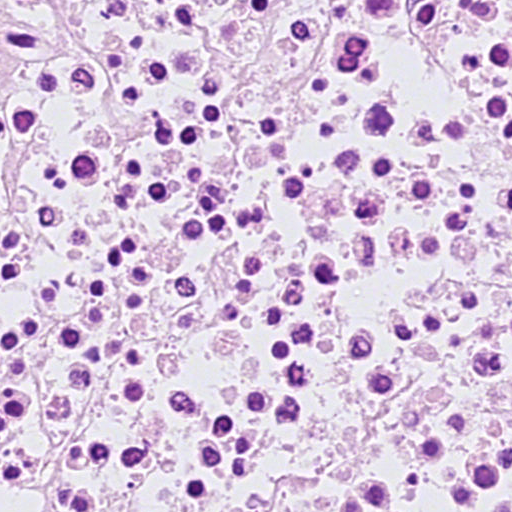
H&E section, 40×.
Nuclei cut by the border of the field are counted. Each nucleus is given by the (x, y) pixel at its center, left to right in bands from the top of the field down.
Nuclei:
(21, 40); (113, 59); (116, 7); (136, 41); (182, 61); (183, 16); (258, 4); (298, 29); (338, 10); (347, 62)
(355, 45); (377, 5); (410, 4); (425, 12); (463, 3); (469, 61); (479, 7); (498, 54); (1, 125); (23, 120)
(47, 81); (82, 77); (130, 92); (154, 113); (157, 70); (188, 105); (209, 86); (210, 113); (268, 125); (318, 84)
(342, 98); (367, 73); (376, 120); (496, 106); (50, 172); (59, 182); (82, 166); (128, 190); (132, 166); (157, 190)
(162, 131); (187, 134); (194, 173); (275, 148); (293, 186); (306, 171); (326, 129); (346, 160); (381, 166); (420, 188)
(425, 131); (454, 129); (466, 189); (508, 129); (10, 239); (45, 215); (77, 236); (119, 200); (128, 245); (192, 228)
(205, 202); (214, 192); (216, 222); (242, 217); (256, 213); (316, 230); (332, 205); (365, 208); (367, 247); (399, 239)
(429, 244); (454, 221); (462, 248); (467, 209); (509, 198); (7, 271); (48, 294); (95, 314); (96, 287); (114, 257)
(133, 300); (139, 273); (185, 286); (185, 319); (229, 311); (243, 285); (252, 265); (273, 315); (293, 292); (294, 270)
(324, 273); (469, 299); (9, 340); (16, 366); (30, 327); (69, 336); (79, 376); (92, 354); (115, 346); (131, 355)
(167, 363); (226, 340); (246, 322); (251, 367); (279, 348); (295, 373); (302, 333); (324, 345); (360, 347); (379, 382)
(402, 331); (425, 351); (430, 323); (455, 339); (486, 362); (487, 330); (1, 423); (7, 392); (13, 407); (58, 407)
(133, 390); (182, 402); (221, 425); (228, 394); (241, 445); (254, 400); (287, 410); (409, 418); (429, 447); (434, 393)
(456, 421); (493, 428); (11, 471); (26, 463); (63, 495); (75, 451); (78, 503); (98, 451); (133, 455); (194, 487)
(210, 455); (237, 465); (351, 506); (374, 494); (412, 478); (461, 493); (483, 476); (506, 457)
The field holds 148 nuclei.